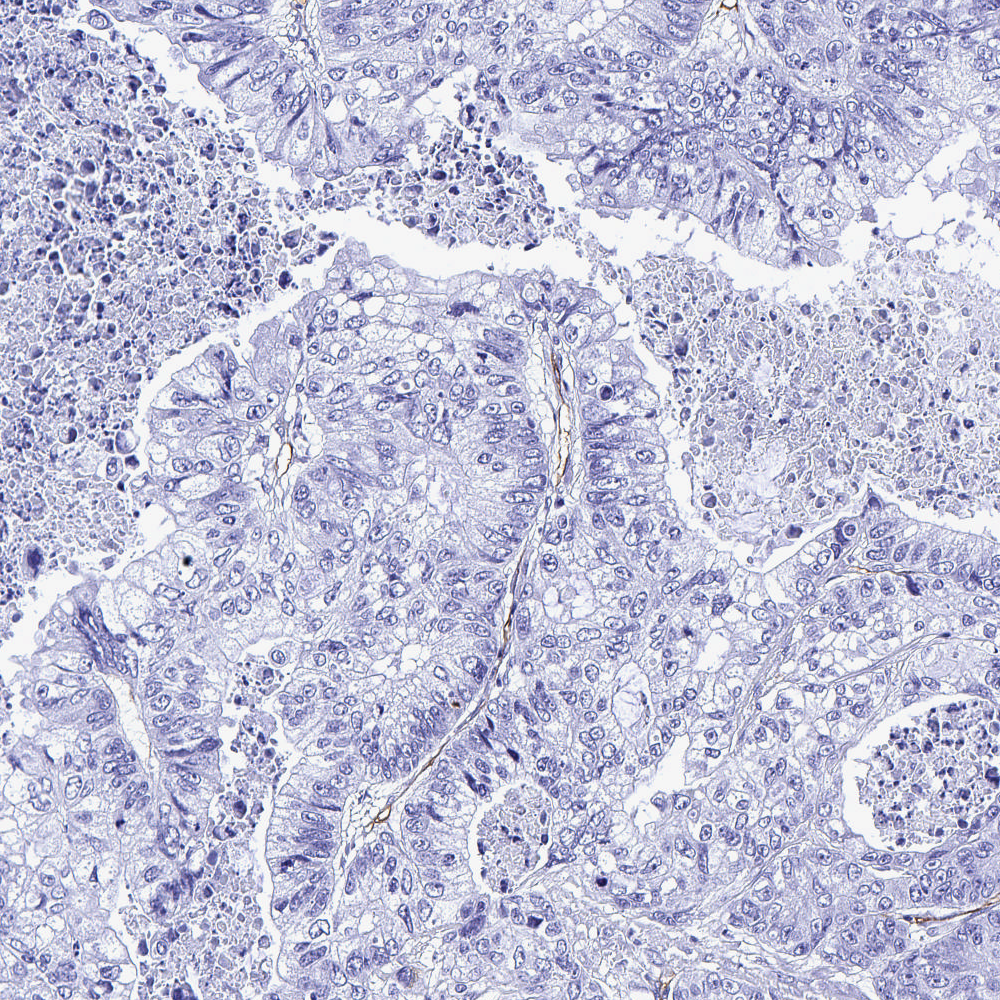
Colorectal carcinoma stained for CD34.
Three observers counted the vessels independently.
Vessel count, median: 5
Range across observers: 3 to 7
Microvessel density: about 20 per mm²